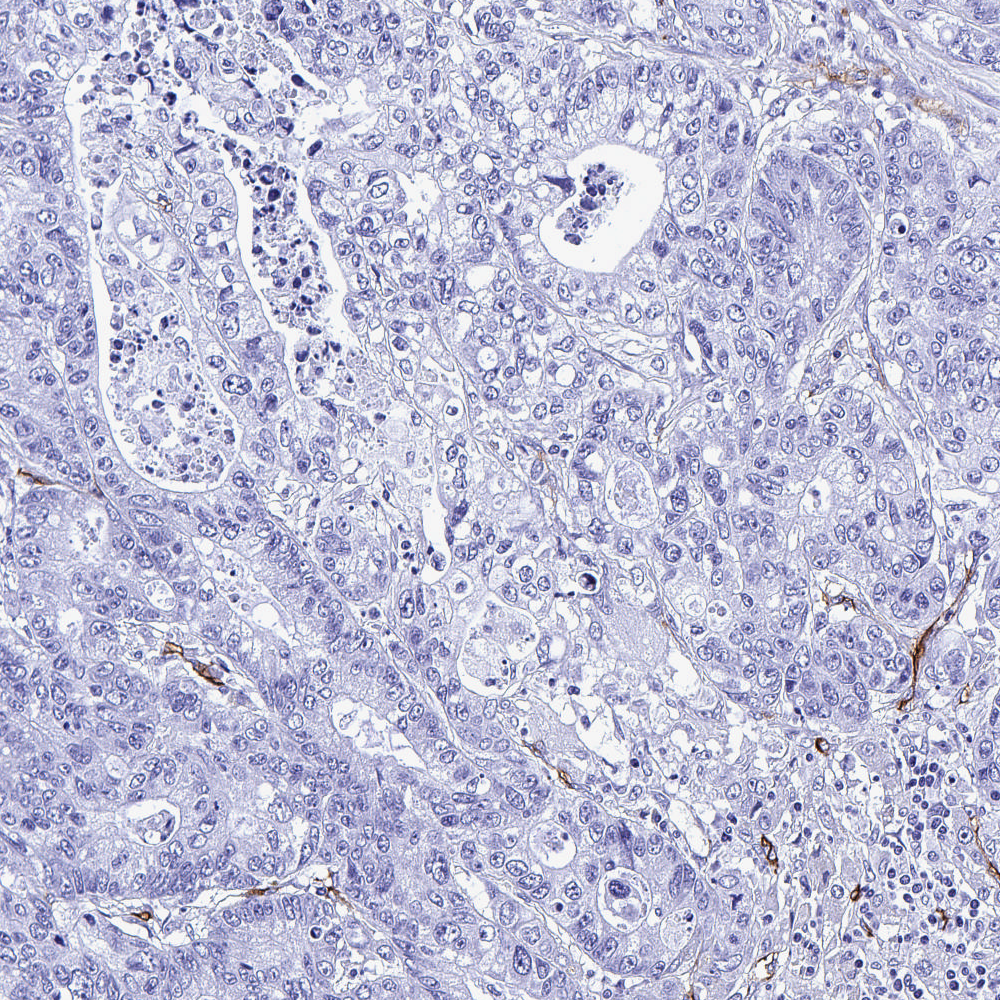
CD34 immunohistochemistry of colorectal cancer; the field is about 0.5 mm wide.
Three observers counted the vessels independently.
The field holds about 17 CD34-positive vessels, or roughly 70 per mm². The observers' counts ran from 15 to 19.